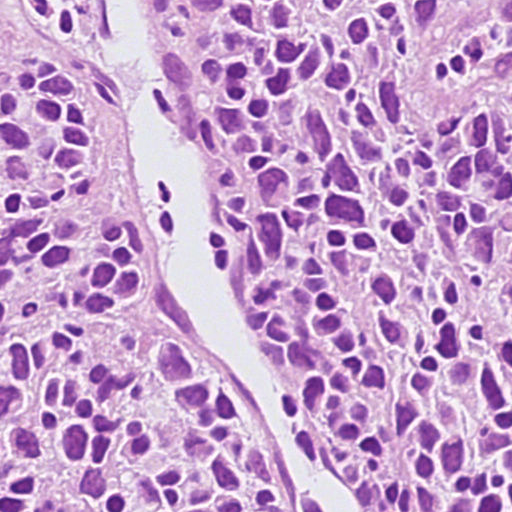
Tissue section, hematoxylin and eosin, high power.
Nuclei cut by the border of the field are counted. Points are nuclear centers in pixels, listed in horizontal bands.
Nuclei:
(41, 6); (65, 21); (81, 6); (103, 20); (160, 4); (176, 31); (183, 10); (206, 4); (232, 40); (241, 13)
(258, 55); (279, 14); (288, 50); (309, 62); (327, 43); (331, 3); (344, 53); (358, 30); (372, 53); (386, 9)
(395, 26); (401, 45); (424, 9); (457, 62); (473, 49); (495, 31); (507, 12); (3, 78); (7, 102); (25, 79)
(45, 69); (47, 109); (55, 84); (73, 114); (76, 64); (102, 91); (104, 80); (161, 101); (176, 71); (186, 116)
(212, 68); (231, 119); (235, 92); (236, 69); (257, 107); (258, 126); (266, 68); (278, 80); (286, 110); (338, 76)
(343, 116); (350, 94); (363, 114); (389, 99); (440, 70); (448, 125); (503, 64); (14, 135); (15, 168); (46, 147)
(67, 157); (74, 135); (82, 187); (163, 191); (206, 132); (227, 177); (244, 144); (257, 161); (266, 142); (272, 185)
(283, 147); (301, 157); (302, 184); (318, 132); (339, 174); (365, 147); (402, 166); (422, 159); (430, 177); (447, 144)
(459, 172); (479, 128); (484, 159); (497, 169); (499, 134); (504, 186); (5, 249); (11, 202); (25, 227); (37, 201)
(37, 242); (54, 255); (58, 194); (65, 229); (112, 233); (132, 236); (166, 221); (215, 239); (235, 223); (236, 203)
(268, 233); (292, 216); (308, 202); (335, 237); (343, 207); (363, 241); (397, 195); (401, 231); (445, 238); (446, 218)
(448, 201); (459, 222); (476, 212); (480, 242); (507, 222); (1, 311); (4, 275); (22, 258); (29, 309); (62, 300)
(76, 297); (98, 301); (102, 275); (121, 256); (125, 282); (171, 307); (221, 258); (237, 278); (253, 256); (257, 319)
(263, 294); (275, 284); (290, 259); (300, 295); (311, 266); (314, 283); (324, 300); (339, 260); (384, 288); (417, 292)
(420, 259); (438, 314); (451, 293); (475, 280); (507, 288); (19, 361); (37, 356); (60, 340); (74, 329); (76, 356)
(97, 372); (125, 379); (128, 341); (173, 362); (273, 351); (276, 328); (297, 356); (328, 323); (339, 381); (344, 340)
(352, 363); (373, 377); (387, 327); (418, 381); (419, 341); (429, 362); (446, 340); (459, 372); (475, 330); (507, 351)
(7, 398); (26, 442); (48, 419); (51, 392); (69, 392); (75, 441); (82, 407); (99, 447); (102, 423); (105, 387)
(134, 427); (135, 391); (140, 445); (195, 394); (197, 446); (205, 417); (218, 434); (224, 406); (242, 390); (289, 404)
(305, 443); (313, 390); (332, 402); (333, 417); (348, 431); (359, 411); (371, 445); (403, 418); (427, 434); (490, 387)
(495, 441); (504, 418); (8, 505); (23, 485); (46, 507); (92, 483); (114, 503); (148, 490); (168, 478); (170, 495)
(199, 496); (224, 475); (230, 506); (258, 465); (264, 497); (285, 477); (309, 505); (327, 462); (338, 453); (350, 472)
(366, 493); (371, 464); (391, 492); (403, 501); (424, 465); (424, 499); (451, 454); (462, 482); (462, 505); (479, 484)
(490, 504); (496, 480); (509, 489)
The field holds 233 nuclei.